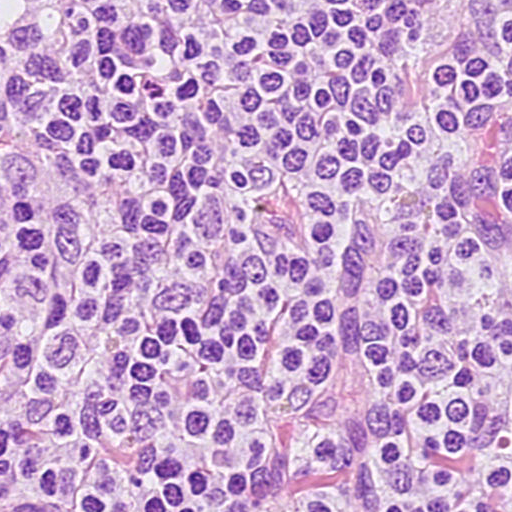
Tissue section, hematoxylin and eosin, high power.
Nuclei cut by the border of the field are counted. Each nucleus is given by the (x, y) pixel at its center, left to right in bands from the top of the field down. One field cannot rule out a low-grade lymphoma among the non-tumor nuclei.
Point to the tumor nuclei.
None.
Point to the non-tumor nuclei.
(1, 53); (25, 36); (68, 11); (79, 52); (80, 26); (104, 13); (104, 40); (124, 59); (135, 37); (150, 60)
(158, 11); (167, 40); (178, 4); (190, 47); (216, 51); (230, 4); (243, 45); (257, 6); (277, 40); (279, 57)
(282, 3); (299, 34); (317, 22); (330, 38); (336, 1); (341, 16); (343, 57); (356, 35); (366, 3); (373, 22)
(388, 42); (395, 10); (410, 17); (415, 31); (464, 45); (485, 22); (507, 30); (2, 111); (15, 86); (32, 101)
(42, 67); (69, 106); (92, 107); (106, 67); (121, 111); (124, 83); (152, 89); (163, 108); (175, 75); (186, 89)
(209, 71); (212, 111); (224, 125); (240, 70); (250, 99); (266, 119); (270, 81); (286, 107); (300, 68); (301, 89)
(305, 127); (321, 97); (330, 126); (338, 89); (352, 126); (361, 68); (363, 106); (377, 76); (383, 99); (444, 74)
(446, 120); (469, 90); (475, 66); (477, 115); (492, 85); (505, 127); (508, 68); (508, 86); (18, 173); (43, 141)
(59, 129); (63, 164); (84, 143); (89, 165); (101, 131); (120, 160); (141, 128); (157, 172); (166, 144); (190, 131)
(195, 175); (201, 153); (215, 177); (238, 178); (247, 135); (259, 174); (278, 143); (294, 159); (326, 166); (347, 149)
(350, 178); (369, 146); (379, 181); (388, 142); (388, 159); (403, 148); (415, 133); (439, 170); (460, 190); (484, 181)
(486, 156); (491, 136); (506, 168); (2, 223); (21, 211); (29, 238); (66, 216); (67, 244); (111, 249); (128, 213)
(146, 253); (153, 224); (158, 207); (179, 196); (180, 243); (208, 216); (236, 235); (238, 213); (264, 241); (279, 222)
(320, 202); (321, 231); (343, 209); (362, 237); (405, 245); (408, 226); (412, 203); (434, 255); (444, 210); (451, 229)
(466, 247); (482, 228); (488, 210); (507, 197); (3, 265); (31, 287); (38, 260); (55, 311); (86, 308); (90, 273)
(112, 306); (119, 277); (173, 297); (195, 259); (214, 310); (232, 277); (237, 319); (254, 268); (268, 296); (281, 263)
(297, 268); (298, 311); (313, 286); (322, 257); (323, 310); (349, 273); (386, 288); (398, 315); (410, 264); (411, 284)
(432, 275); (435, 319); (454, 277); (484, 269); (6, 321); (21, 355); (44, 381); (63, 351); (117, 371); (128, 325)
(141, 371); (149, 347); (164, 356); (166, 330); (189, 330); (210, 350); (226, 335); (245, 346); (249, 378); (261, 332)
(291, 358); (306, 332); (318, 369); (324, 342); (349, 329); (373, 330); (376, 352); (384, 376); (406, 362); (409, 337)
(434, 363); (459, 348); (462, 377); (482, 354); (496, 326); (506, 346); (2, 440); (22, 433); (37, 409); (62, 424)
(89, 423); (93, 394); (107, 406); (117, 423); (143, 415); (161, 398); (195, 422); (199, 389); (223, 431); (244, 412)
(275, 390); (298, 396); (326, 406); (356, 435); (378, 419); (397, 421); (405, 392); (428, 412); (429, 446); (452, 440)
(456, 409); (487, 437); (503, 441); (3, 466); (3, 491); (27, 466); (38, 507); (47, 481); (66, 479); (84, 451)
(91, 504); (101, 467); (106, 484); (119, 506); (134, 480); (145, 458); (154, 505); (167, 468); (172, 493); (186, 510)
(196, 482); (216, 495); (222, 457); (236, 483); (236, 507); (254, 452); (255, 502); (261, 482); (279, 467); (317, 507)
(325, 450); (342, 454); (366, 489); (389, 452); (393, 508); (399, 477); (417, 509); (437, 506); (441, 477); (481, 507)
(498, 477)
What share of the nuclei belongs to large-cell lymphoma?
None of the 271 nuclei belongs to large-cell lymphoma.